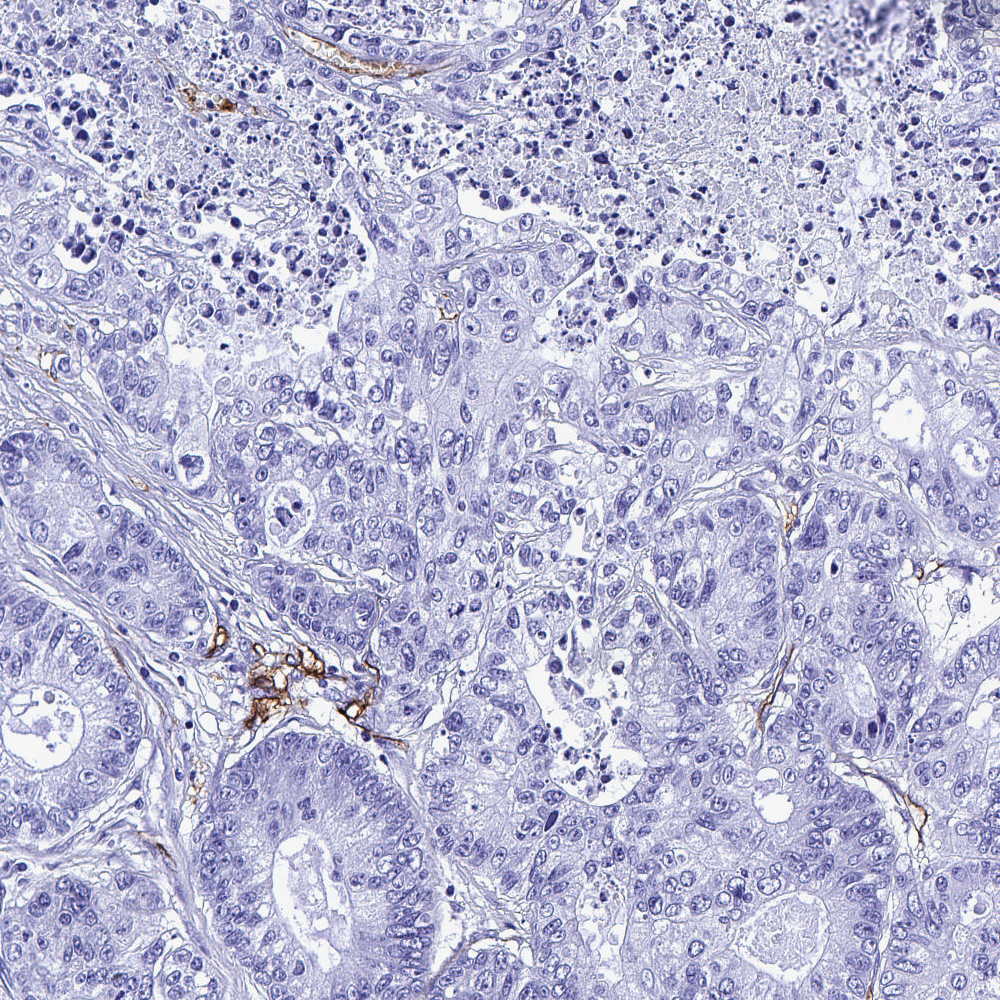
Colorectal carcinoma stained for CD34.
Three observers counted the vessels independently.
The field holds about 9 CD34-positive vessels, or roughly 40 per mm². The observers' counts ran from 7 to 14.